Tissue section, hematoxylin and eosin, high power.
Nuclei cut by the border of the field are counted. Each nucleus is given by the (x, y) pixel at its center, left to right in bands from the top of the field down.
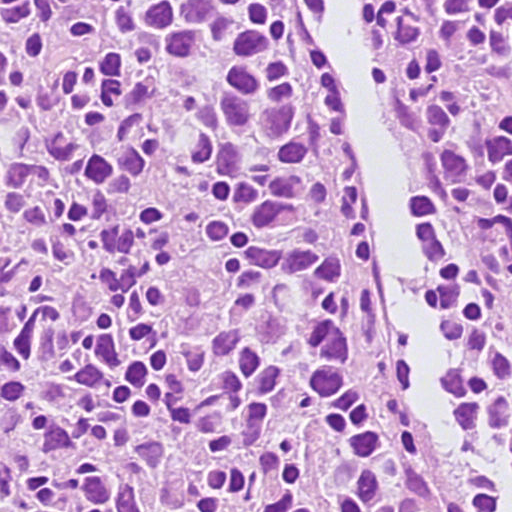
The field holds 237 nuclei.
Nuclei:
(2, 62) (7, 1) (15, 11) (32, 43) (42, 8) (81, 27) (109, 63) (123, 20) (142, 54) (158, 14)
(179, 42) (196, 10) (219, 26) (229, 1) (249, 42) (257, 13) (276, 29) (302, 29) (314, 5) (317, 58)
(368, 12) (376, 38) (383, 11) (405, 31) (432, 60) (447, 29) (455, 5) (475, 35) (486, 2) (496, 41)
(502, 13) (2, 100) (15, 77) (22, 100) (42, 98) (68, 80) (79, 100) (87, 74) (92, 116) (108, 90)
(127, 123) (136, 94) (188, 103) (207, 115) (234, 109) (240, 79) (275, 70) (277, 119) (279, 91) (326, 79)
(333, 102) (335, 125) (378, 75) (406, 114) (412, 69) (418, 91) (436, 115) (446, 94) (452, 108) (506, 124)
(16, 174) (20, 140) (39, 171) (60, 145) (73, 166) (97, 168) (118, 184) (131, 160) (149, 145) (201, 149)
(220, 189) (227, 160) (258, 167) (259, 179) (286, 184) (292, 151) (312, 133) (317, 191) (347, 173) (428, 163)
(434, 134) (436, 187) (452, 164) (486, 180) (498, 148) (507, 170) (13, 201) (34, 215) (39, 245) (57, 250)
(59, 206) (69, 227) (75, 211) (98, 204) (109, 238) (124, 241) (149, 215) (160, 240) (190, 217) (216, 230)
(239, 239) (244, 192) (269, 210) (309, 235) (346, 208) (351, 192) (357, 228) (362, 251) (363, 208) (420, 205)
(424, 231) (433, 249) (459, 193) (492, 220) (499, 192) (504, 251) (5, 276) (5, 319) (21, 312) (35, 283)
(48, 313) (80, 307) (108, 278) (117, 300) (126, 279) (134, 302) (142, 269) (152, 295) (162, 257) (192, 297)
(232, 264) (245, 300) (247, 278) (263, 256) (299, 260) (329, 269) (329, 303) (344, 308) (364, 299) (378, 280)
(431, 297) (448, 271) (448, 294) (471, 276) (471, 311) (487, 297) (491, 263) (509, 267) (8, 360) (25, 336)
(46, 344) (61, 339) (65, 365) (75, 334) (87, 340) (88, 375) (103, 321) (105, 348) (136, 373) (138, 331)
(157, 359) (173, 382) (188, 325) (192, 355) (225, 341) (231, 382) (248, 361) (265, 380) (270, 327) (318, 332)
(325, 382) (334, 348) (402, 372) (403, 339) (451, 329) (453, 382) (476, 339) (500, 365) (8, 419) (11, 390)
(38, 421) (52, 391) (54, 437) (80, 427) (85, 403) (97, 430) (107, 415) (120, 393) (120, 436) (140, 407)
(152, 390) (168, 399) (181, 414) (206, 424) (208, 401) (220, 443) (234, 400) (251, 431) (256, 409) (285, 445)
(305, 401) (336, 421) (345, 400) (358, 413) (363, 443) (391, 405) (403, 418) (407, 441) (466, 414) (476, 384)
(497, 412) (3, 481) (20, 461) (21, 503) (35, 481) (44, 495) (70, 483) (85, 468) (94, 489) (125, 501)
(150, 451) (171, 494) (206, 504) (215, 478) (235, 480) (268, 460) (280, 504) (290, 474) (301, 509) (349, 505)
(366, 485) (385, 508) (408, 505) (415, 483) (454, 507) (482, 482) (484, 502)